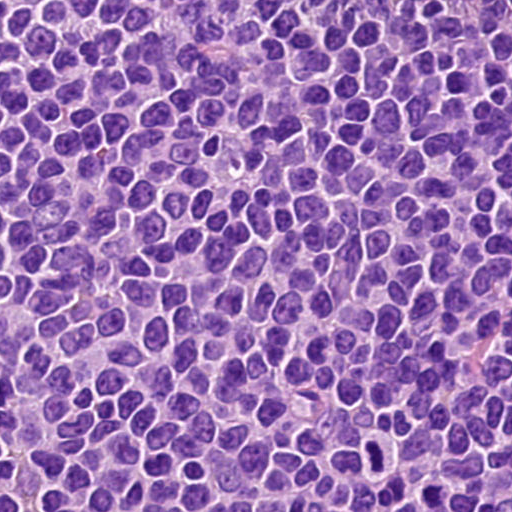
H&E section, 40×.
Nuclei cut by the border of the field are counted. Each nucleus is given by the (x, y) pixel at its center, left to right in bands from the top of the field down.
Nuclei:
(2, 7) (8, 50) (17, 21) (39, 40) (54, 11) (64, 58) (72, 37) (84, 5) (89, 51) (108, 40)
(109, 60) (112, 9) (131, 51) (136, 18) (151, 38) (153, 54) (166, 3) (168, 44) (186, 56) (191, 9)
(207, 30) (228, 7) (244, 32) (266, 8) (272, 47) (284, 22) (301, 40) (311, 61) (315, 2) (328, 12)
(334, 37) (348, 19) (349, 60) (367, 33) (406, 10) (410, 34) (424, 63) (430, 9) (444, 61) (445, 27)
(485, 22) (496, 9) (502, 45) (3, 80) (14, 100) (35, 126) (40, 78) (47, 109) (71, 91) (81, 116)
(99, 83) (114, 126) (117, 81) (124, 98) (139, 73) (155, 113) (166, 78) (179, 99) (203, 67) (208, 111)
(210, 86) (226, 72) (230, 96) (250, 110) (274, 67) (286, 127) (317, 95) (346, 87) (356, 109) (371, 75)
(379, 89) (385, 117) (388, 64) (400, 92) (405, 75) (417, 109) (430, 85) (452, 107) (456, 82) (481, 110)
(484, 127) (492, 73) (497, 116) (498, 94) (4, 163) (11, 137) (26, 160) (49, 167) (63, 187) (66, 142)
(90, 165) (91, 136) (102, 152) (111, 155) (121, 174) (131, 150) (149, 137) (160, 170) (183, 152) (184, 128)
(193, 176) (211, 145) (252, 160) (259, 134) (271, 171) (293, 152) (303, 178) (320, 141) (331, 185) (337, 160)
(351, 132) (358, 177) (367, 146) (388, 153) (410, 163) (419, 132) (436, 143) (438, 188) (459, 140) (462, 165)
(502, 163) (505, 179) (1, 224) (1, 255) (10, 192) (20, 235) (22, 209) (38, 193) (46, 235) (50, 213)
(67, 231) (85, 199) (103, 220) (110, 248) (114, 195) (123, 219) (141, 194) (147, 249) (151, 227) (163, 251)
(174, 203) (188, 241) (200, 203) (216, 220) (218, 253) (235, 232) (237, 201) (259, 220) (262, 196) (280, 197)
(282, 219) (292, 240) (308, 207) (313, 235) (334, 234) (349, 215) (350, 247) (369, 218) (372, 193) (377, 242)
(403, 253) (405, 207) (415, 224) (436, 218) (439, 240) (471, 252) (480, 224) (485, 199) (492, 243) (503, 217)
(505, 244) (3, 285) (20, 288) (33, 258) (45, 302) (62, 282) (68, 257) (81, 310) (88, 271) (103, 267)
(136, 267) (140, 291) (161, 271) (172, 295) (185, 318) (197, 293) (214, 282) (229, 301) (250, 261) (262, 301)
(287, 258) (287, 307) (302, 279) (321, 264) (322, 303) (363, 286) (375, 274) (396, 292) (409, 275) (423, 304)
(439, 266) (454, 298) (480, 281) (497, 266) (509, 287) (2, 324) (7, 351) (24, 334) (32, 353) (42, 363)
(52, 326) (61, 381) (68, 342) (84, 335) (110, 321) (110, 381) (125, 354) (155, 333) (185, 353) (198, 379)
(213, 349) (216, 324) (234, 371) (244, 339) (255, 365) (275, 355) (277, 336) (296, 371) (316, 348) (323, 376)
(345, 341) (360, 354) (365, 320) (375, 370) (388, 320) (390, 352) (392, 378) (404, 340) (407, 369) (421, 346)
(427, 380) (436, 351) (449, 321) (449, 371) (487, 323) (496, 369) (506, 328) (508, 346) (4, 389) (7, 419)
(28, 430) (55, 407) (72, 445) (76, 425) (83, 398) (104, 429) (105, 408) (128, 402) (142, 420) (161, 384)
(161, 435) (182, 404) (186, 445) (203, 425) (220, 409) (225, 390) (233, 436) (247, 400) (270, 411) (280, 439)
(308, 395) (308, 445) (324, 425) (343, 417) (347, 391) (348, 437) (363, 417) (380, 394) (384, 422) (400, 422)
(416, 444) (420, 404) (439, 416) (457, 438) (470, 399) (479, 431) (494, 410) (508, 420) (5, 469) (7, 504)
(28, 481) (48, 462) (51, 499) (75, 478) (88, 459) (100, 499) (114, 480) (122, 448) (133, 493) (152, 508)
(157, 492) (159, 465) (172, 489) (173, 509) (193, 470) (196, 497) (218, 508) (227, 478) (239, 507) (253, 458)
(265, 506) (275, 480) (286, 461) (297, 504) (306, 473) (313, 507) (324, 486) (340, 493) (345, 461) (361, 498)
(375, 455) (383, 496) (396, 488) (406, 508) (414, 474) (432, 494) (462, 466) (462, 503) (485, 507) (498, 459)
(505, 506)
The field holds 331 nuclei.